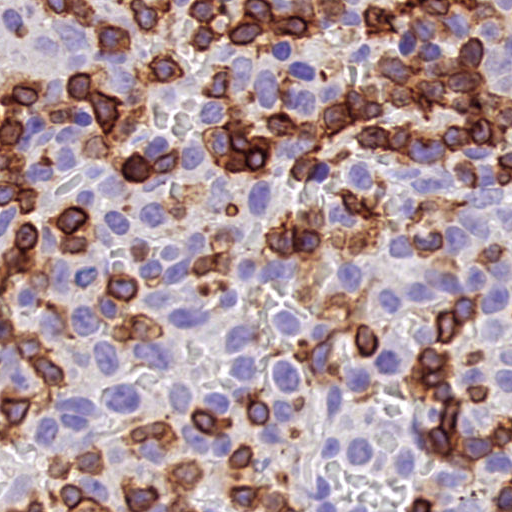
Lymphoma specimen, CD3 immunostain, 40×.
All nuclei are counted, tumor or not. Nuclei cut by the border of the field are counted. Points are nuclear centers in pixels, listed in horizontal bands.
46% of the counted nuclei are positive (109 of 236).
Positive:
(21, 31) (57, 4) (82, 11) (113, 38) (143, 14) (201, 10) (203, 37) (244, 33) (259, 9) (295, 26)
(332, 8) (377, 21) (423, 28) (428, 51) (434, 5) (469, 2) (471, 52) (484, 11) (24, 95) (58, 115)
(79, 85) (104, 109) (165, 68) (218, 83) (281, 125) (337, 115) (355, 100) (372, 109) (393, 69) (400, 96)
(431, 89) (464, 81) (504, 118) (2, 160) (10, 131) (16, 162) (95, 146) (127, 128) (135, 168) (165, 162)
(221, 142) (234, 161) (240, 142) (255, 159) (304, 168) (307, 129) (373, 137) (399, 140) (425, 151) (456, 136)
(465, 173) (481, 131) (503, 177) (506, 160) (5, 194) (25, 199) (25, 237) (70, 220) (73, 244) (177, 211)
(221, 241) (231, 209) (281, 240) (307, 241) (337, 238) (355, 205) (356, 242) (417, 213) (428, 242) (492, 252)
(11, 258) (39, 281) (122, 289) (202, 264) (463, 309) (5, 331) (29, 348) (48, 370) (120, 333) (143, 327)
(301, 350) (319, 358) (365, 340) (431, 359) (433, 379) (445, 326) (473, 357) (15, 408) (148, 431) (203, 419)
(258, 412) (440, 440) (442, 392) (449, 415) (476, 447) (477, 392) (502, 437) (34, 506) (58, 466) (79, 500)
(88, 461) (141, 498) (179, 506) (188, 471) (240, 457) (244, 495) (272, 501) (420, 506) (505, 498)
Negative:
(11, 19) (47, 45) (68, 34) (111, 57) (180, 2) (282, 50) (324, 23) (351, 19) (359, 53) (406, 43)
(455, 24) (487, 30) (498, 62) (504, 3) (33, 126) (53, 88) (82, 118) (123, 82) (160, 117) (180, 124)
(212, 112) (240, 73) (265, 88) (290, 96) (301, 70) (306, 102) (326, 93) (38, 172) (45, 136) (64, 158)
(67, 133) (68, 184) (93, 171) (110, 186) (154, 182) (155, 147) (177, 191) (191, 156) (281, 147) (298, 147)
(321, 172) (358, 177) (402, 172) (434, 182) (475, 152) (485, 174) (6, 218) (47, 241) (85, 198) (100, 233)
(116, 221) (151, 213) (169, 252) (195, 240) (218, 194) (258, 196) (339, 215) (401, 246) (407, 207) (455, 239)
(475, 224) (487, 196) (24, 297) (60, 275) (86, 276) (107, 307) (149, 269) (155, 298) (176, 271) (186, 317)
(228, 298) (245, 267) (270, 270) (348, 276) (388, 301) (420, 292) (442, 281) (475, 280) (494, 299) (19, 380)
(50, 325) (83, 321) (105, 357) (150, 354) (238, 339) (243, 368) (285, 376) (286, 322) (317, 330) (357, 379)
(386, 362) (423, 335) (472, 375) (491, 329) (504, 379) (506, 357) (45, 430) (72, 422) (77, 404) (123, 397)
(180, 396) (193, 438) (217, 402) (221, 444) (271, 433) (282, 410) (294, 434) (298, 403) (330, 447) (332, 399)
(387, 442) (392, 410) (394, 391) (94, 487) (152, 452) (260, 464) (322, 489) (326, 507) (333, 472) (355, 478)
(358, 451) (367, 499) (375, 485) (404, 460) (450, 478) (472, 505) (499, 463)